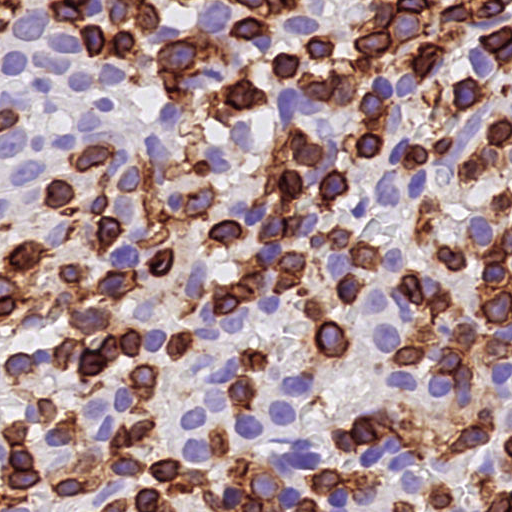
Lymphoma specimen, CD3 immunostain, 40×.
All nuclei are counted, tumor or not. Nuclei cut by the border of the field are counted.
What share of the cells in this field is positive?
About 52%, of roughly 200 counted.